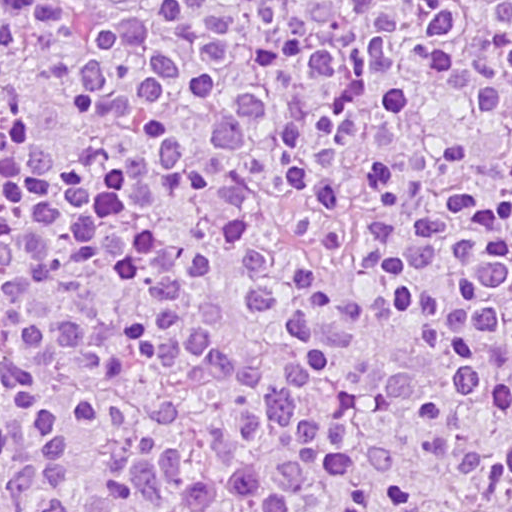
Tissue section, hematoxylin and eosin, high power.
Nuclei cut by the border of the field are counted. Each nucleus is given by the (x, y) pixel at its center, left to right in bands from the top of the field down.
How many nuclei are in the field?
The field holds 185 nuclei.
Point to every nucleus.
(5, 34) (17, 3) (47, 12) (82, 24) (105, 39) (132, 31) (169, 9) (185, 32) (193, 2) (215, 24)
(216, 51) (264, 57) (266, 13) (290, 47) (297, 25) (321, 62) (323, 11) (356, 61) (360, 4) (378, 54)
(384, 22) (421, 50) (432, 2) (440, 60) (441, 23) (500, 40) (504, 11) (509, 56) (11, 98) (58, 69)
(82, 102) (92, 76) (103, 106) (120, 70) (121, 105) (138, 118) (149, 89) (163, 67) (201, 85) (249, 105)
(296, 108) (324, 124) (348, 94) (394, 99) (459, 77) (482, 69) (487, 98) (2, 140) (8, 167) (11, 191)
(18, 132) (36, 185) (39, 161) (70, 177) (91, 155) (114, 178) (135, 167) (154, 128) (169, 152) (171, 182)
(196, 179) (227, 133) (237, 178) (255, 165) (285, 157) (290, 134) (295, 177) (324, 156) (344, 130) (377, 174)
(415, 187) (454, 152) (4, 228) (4, 254) (35, 246) (44, 212) (76, 195) (82, 228) (83, 253) (106, 203)
(115, 245) (141, 193) (143, 241) (230, 194) (234, 229) (301, 226) (327, 196) (330, 240) (381, 230) (388, 197)
(419, 254) (428, 226) (459, 201) (463, 249) (483, 217) (497, 247) (503, 209) (12, 315) (15, 286) (40, 272)
(53, 264) (68, 285) (125, 267) (162, 260) (165, 290) (167, 319) (198, 265) (209, 312) (253, 260) (259, 302)
(302, 278) (319, 298) (352, 310) (371, 258) (378, 302) (383, 313) (391, 265) (401, 297) (427, 302) (456, 317)
(466, 288) (484, 318) (492, 274) (7, 381) (17, 372) (31, 334) (45, 355) (68, 333) (91, 359) (100, 333)
(112, 368) (134, 330) (146, 348) (168, 352) (198, 341) (220, 362) (249, 375) (296, 374) (298, 326) (316, 359)
(331, 335) (429, 334) (460, 347) (465, 379) (14, 430) (24, 399) (44, 421) (83, 410) (115, 414) (146, 444)
(165, 413) (217, 433) (249, 423) (279, 405) (306, 430) (336, 433) (343, 403) (380, 403) (398, 384) (428, 410)
(438, 446) (452, 421) (501, 396) (21, 479) (53, 448) (54, 473) (54, 506) (117, 489) (119, 459) (145, 479)
(169, 462) (197, 493) (225, 450) (246, 482) (274, 503) (289, 470) (306, 454) (336, 463) (349, 509) (357, 495)
(379, 457) (396, 494) (469, 462) (493, 477) (509, 459)